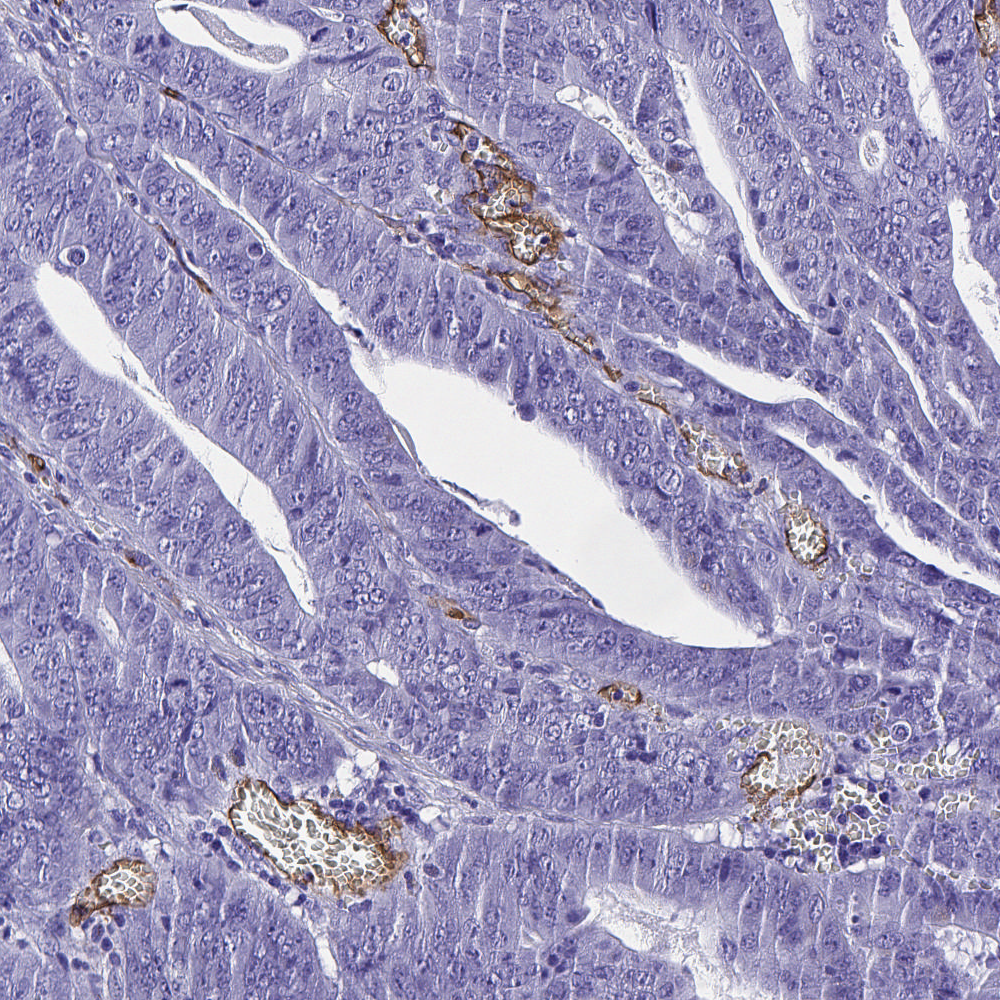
CD34 immunohistochemistry of colorectal cancer; the field is about 0.5 mm wide.
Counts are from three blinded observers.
The field holds about 17 CD34-positive vessels, or roughly 70 per mm². The observers' counts ran from 8 to 18.